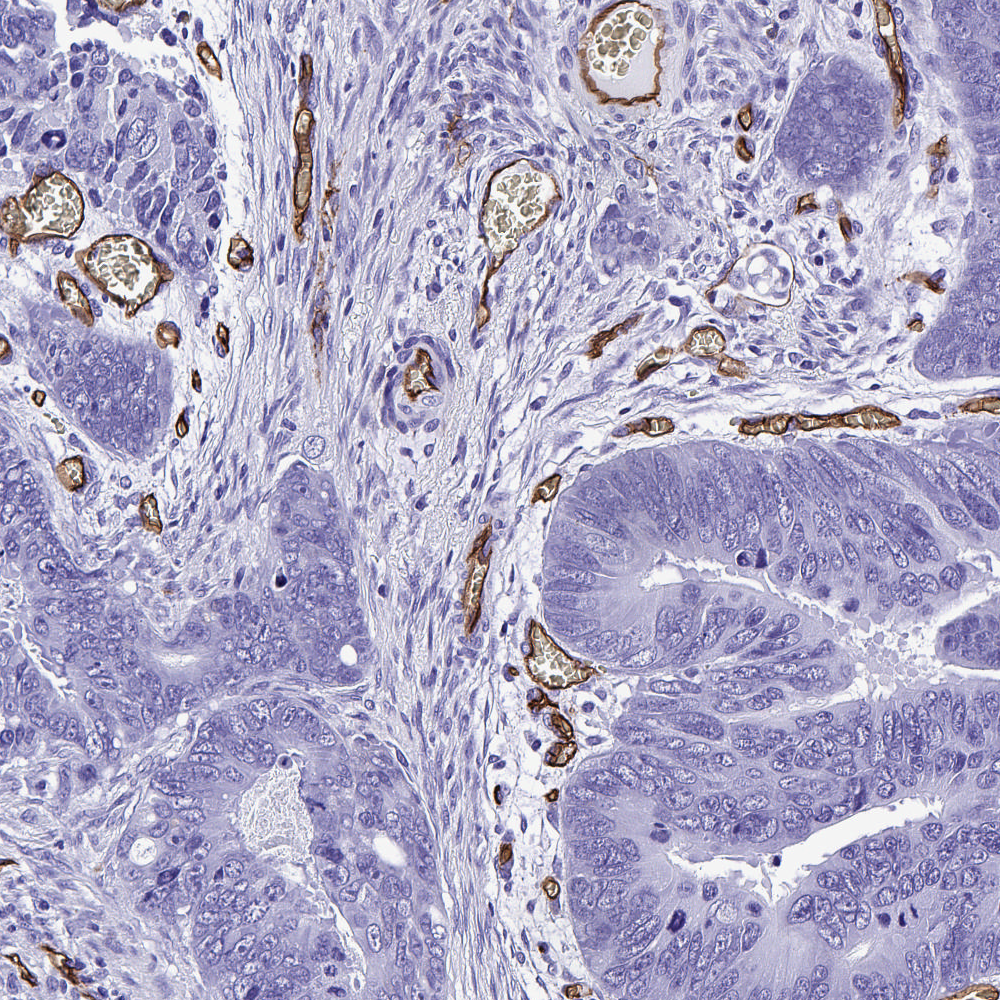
Colorectal carcinoma, CD34 immunostain, 20×.
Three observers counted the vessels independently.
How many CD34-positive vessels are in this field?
About 44 (median of the three counts; range 42 to 50).
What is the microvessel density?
About 180 per mm².